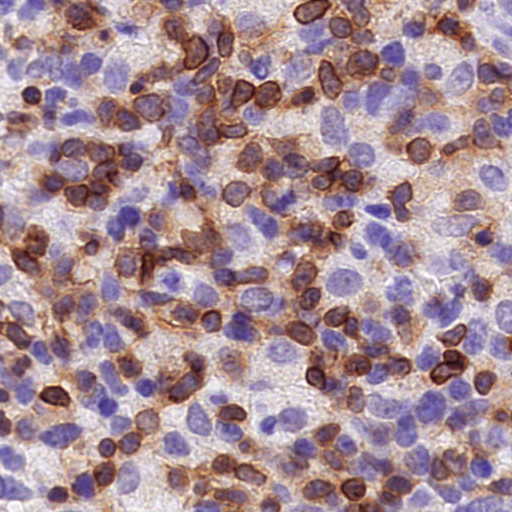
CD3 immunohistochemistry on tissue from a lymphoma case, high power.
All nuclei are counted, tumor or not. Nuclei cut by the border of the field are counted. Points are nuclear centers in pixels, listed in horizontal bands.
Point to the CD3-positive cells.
(22, 43) (67, 43) (83, 16) (104, 35) (171, 3) (174, 27) (194, 51) (225, 43) (245, 57) (312, 10)
(339, 26) (356, 10) (362, 36) (362, 63) (447, 25) (464, 3) (468, 42) (16, 117) (30, 94) (48, 119)
(105, 111) (126, 120) (137, 85) (149, 106) (205, 93) (206, 70) (207, 125) (242, 92) (267, 94) (302, 96)
(329, 79) (388, 74) (490, 73) (496, 96) (52, 183) (54, 151) (72, 146) (98, 187) (99, 151) (105, 170)
(124, 146) (131, 161) (186, 191) (233, 129) (249, 157) (271, 169) (283, 144) (294, 164) (322, 181) (324, 164)
(351, 179) (418, 149) (455, 145) (482, 134) (36, 241) (77, 195) (91, 246) (99, 203) (147, 240) (155, 219)
(175, 255) (200, 239) (235, 192) (267, 197) (310, 235) (343, 218) (401, 200) (467, 200) (483, 238) (25, 261)
(63, 305) (127, 263) (154, 298) (185, 312) (254, 274) (303, 275) (310, 297) (335, 315) (399, 314) (401, 256)
(480, 287) (17, 335) (20, 365) (60, 346) (84, 379) (128, 365) (129, 321) (194, 360) (211, 320) (230, 360)
(304, 328) (315, 377) (350, 326) (357, 365) (376, 349) (398, 365) (449, 366) (451, 336) (484, 381) (3, 395)
(3, 423) (55, 394) (129, 443) (146, 419) (185, 386) (233, 412) (246, 447) (328, 433) (355, 398) (501, 416)
(56, 493) (83, 485) (104, 472) (106, 448) (178, 478) (200, 488) (222, 463) (237, 496) (249, 474) (270, 505)
(317, 488) (332, 460) (353, 488) (398, 483) (439, 469) (454, 461) (502, 486)
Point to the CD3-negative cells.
(6, 6) (30, 9) (89, 62) (124, 28) (195, 1) (214, 26) (311, 31) (317, 46) (393, 53) (412, 28)
(500, 47) (15, 68) (35, 69) (54, 68) (54, 95) (72, 75) (74, 116) (115, 76) (177, 108) (183, 85)
(253, 115) (261, 66) (298, 68) (332, 125) (350, 99) (375, 95) (400, 122) (409, 75) (426, 97) (430, 123)
(432, 71) (459, 78) (484, 105) (502, 123) (73, 169) (194, 150) (197, 178) (361, 154) (492, 176) (113, 228)
(127, 216) (239, 237) (261, 222) (283, 201) (336, 202) (357, 250) (373, 232) (377, 210) (385, 240) (454, 225)
(503, 253) (4, 273) (21, 311) (64, 266) (86, 306) (109, 287) (171, 281) (204, 294) (220, 256) (226, 277)
(241, 318) (256, 298) (284, 262) (343, 283) (398, 289) (432, 306) (449, 312) (504, 316) (42, 353) (93, 334)
(112, 339) (112, 377) (237, 331) (282, 352) (332, 339) (375, 330) (376, 373) (426, 357) (475, 335) (498, 346)
(24, 391) (26, 428) (60, 435) (93, 396) (106, 407) (119, 424) (144, 387) (175, 444) (197, 419) (218, 399)
(228, 432) (268, 423) (292, 417) (345, 444) (380, 434) (383, 406) (405, 430) (430, 406) (459, 388) (467, 413)
(495, 438) (10, 459) (12, 488) (127, 476) (207, 506) (281, 491) (305, 448) (333, 500) (368, 466) (417, 460)
(455, 490) (477, 505) (480, 466)
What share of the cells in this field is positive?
53%: 127 of 240.